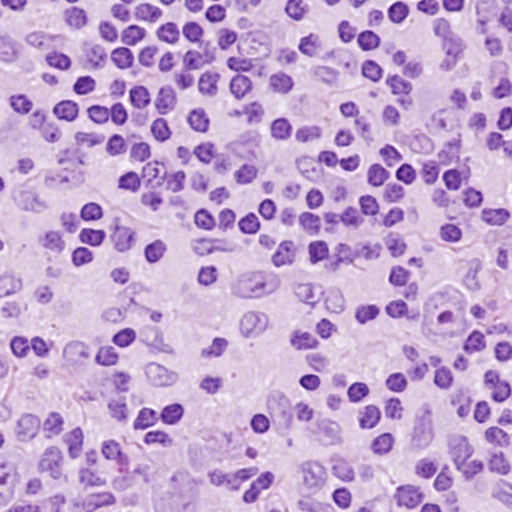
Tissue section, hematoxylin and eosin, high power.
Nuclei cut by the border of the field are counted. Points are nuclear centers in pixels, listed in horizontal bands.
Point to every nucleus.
(8, 48); (13, 3); (38, 38); (57, 59); (71, 0); (74, 16); (93, 56); (107, 30); (119, 11); (121, 57)
(128, 1); (131, 34); (147, 11); (147, 55); (165, 1); (165, 61); (167, 32); (191, 31); (192, 59); (193, 4)
(214, 12); (225, 38); (239, 63); (254, 44); (286, 55); (295, 8); (309, 44); (332, 1); (342, 59); (345, 30)
(356, 1); (367, 39); (374, 17); (397, 11); (398, 57); (427, 6); (439, 25); (447, 63); (452, 4); (452, 43)
(485, 10); (492, 45); (506, 18); (19, 103); (37, 118); (49, 78); (65, 109); (83, 84); (97, 113); (117, 87)
(117, 113); (138, 96); (164, 99); (183, 79); (197, 119); (207, 81); (239, 85); (253, 111); (280, 82); (325, 73)
(348, 108); (362, 127); (370, 69); (390, 113); (398, 84); (412, 68); (458, 97); (475, 94); (477, 120); (502, 88)
(504, 118); (1, 183); (24, 164); (50, 132); (64, 178); (70, 154); (87, 137); (115, 144); (129, 180); (139, 150)
(153, 173); (159, 129); (175, 181); (182, 153); (199, 181); (204, 151); (220, 163); (245, 173); (267, 186); (280, 128)
(290, 190); (307, 133); (308, 168); (327, 157); (343, 137); (349, 162); (376, 174); (389, 154); (392, 191); (405, 173)
(420, 143); (429, 171); (450, 151); (452, 178); (494, 139); (508, 146); (27, 199); (52, 240); (69, 221); (80, 255)
(90, 211); (91, 236); (122, 236); (151, 199); (154, 250); (203, 219); (207, 246); (218, 194); (225, 218); (248, 223)
(265, 240); (266, 208); (283, 253); (287, 215); (309, 222); (313, 198); (317, 250); (339, 193); (344, 253); (352, 213)
(392, 216); (394, 244); (439, 197); (449, 232); (471, 196); (494, 215); (8, 283); (9, 309); (42, 293); (113, 314)
(119, 274); (155, 315); (206, 274); (255, 283); (308, 292); (332, 263); (334, 300); (365, 312); (396, 308); (398, 275)
(410, 290); (414, 260); (444, 312); (472, 274); (476, 311); (502, 258); (1, 369); (18, 345); (38, 346); (40, 370)
(75, 353); (105, 355); (119, 380); (123, 336); (159, 373); (210, 383); (214, 347); (252, 323); (302, 339); (309, 381)
(315, 360); (324, 328); (338, 380); (395, 381); (409, 352); (417, 370); (440, 372); (460, 362); (473, 341); (496, 328)
(502, 350); (1, 439); (4, 412); (26, 426); (52, 424); (73, 441); (117, 408); (144, 418); (156, 437); (171, 413)
(258, 422); (280, 412); (303, 411); (328, 432); (333, 401); (356, 391); (368, 416); (381, 443); (392, 407); (422, 427)
(463, 407); (481, 411); (496, 436); (500, 393); (505, 417); (7, 480); (24, 507); (32, 485); (51, 461); (89, 477)
(90, 456); (93, 500); (110, 449); (122, 481); (230, 476); (250, 452); (257, 487); (274, 503); (312, 474); (313, 505)
(341, 469); (341, 496); (408, 495); (425, 467); (430, 507); (442, 480); (460, 449); (472, 469); (497, 462); (503, 491)
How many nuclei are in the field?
The field holds 230 nuclei.